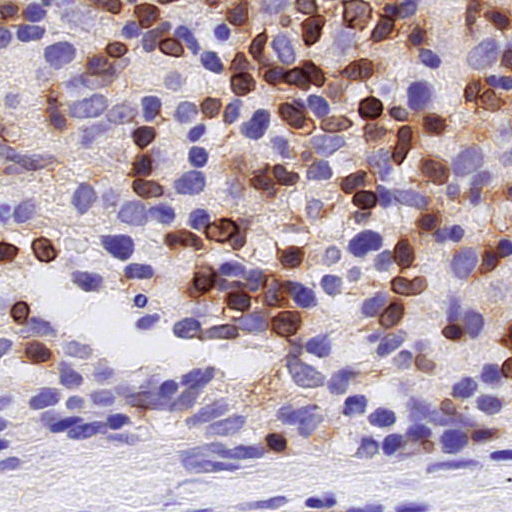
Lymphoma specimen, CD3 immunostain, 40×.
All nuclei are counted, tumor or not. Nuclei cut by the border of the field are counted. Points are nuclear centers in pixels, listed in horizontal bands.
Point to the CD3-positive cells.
(7, 11), (108, 4), (115, 48), (146, 14), (165, 0), (171, 47), (211, 2), (237, 12), (257, 43), (305, 5)
(311, 29), (355, 12), (381, 28), (418, 36), (471, 12), (496, 18), (507, 59), (56, 114), (97, 64), (211, 106)
(240, 75), (273, 75), (292, 114), (296, 78), (314, 73), (333, 91), (335, 123), (357, 69), (370, 108), (397, 113)
(433, 123), (472, 89), (490, 101), (142, 164), (144, 135), (146, 188), (261, 181), (284, 175), (352, 181), (373, 133)
(402, 144), (431, 168), (7, 252), (42, 249), (183, 238), (221, 229), (363, 199), (403, 252), (427, 221), (19, 311)
(203, 277), (237, 300), (277, 293), (291, 256), (391, 313), (408, 285), (489, 258), (37, 351), (286, 322), (424, 363)
(451, 331), (506, 336), (507, 367), (275, 441), (448, 407), (484, 432)
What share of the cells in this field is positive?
36% (66 positive).